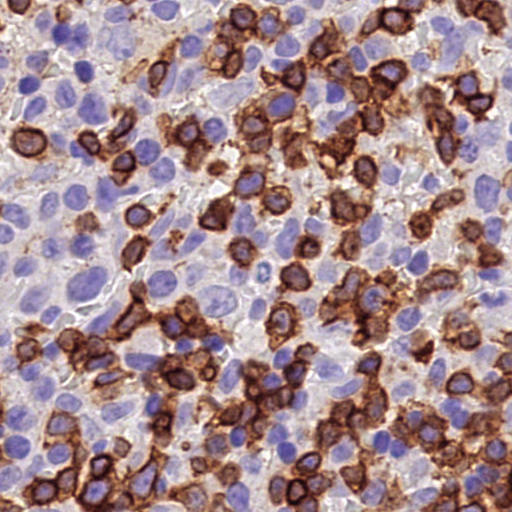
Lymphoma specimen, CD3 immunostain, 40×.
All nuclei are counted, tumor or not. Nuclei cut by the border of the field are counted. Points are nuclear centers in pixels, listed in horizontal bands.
Positive:
(19, 4) (63, 12) (220, 48) (229, 30) (242, 16) (269, 24) (320, 48) (370, 23) (396, 20) (414, 3)
(468, 5) (490, 14) (123, 125) (156, 72) (231, 65) (251, 124) (294, 75) (338, 69) (351, 126) (360, 88)
(373, 121) (380, 92) (389, 70) (427, 95) (443, 116) (468, 84) (479, 103) (27, 141) (88, 142) (123, 163)
(188, 133) (216, 166) (250, 183) (259, 142) (338, 148) (364, 172) (446, 147) (87, 221) (133, 250) (137, 214)
(211, 221) (242, 250) (275, 202) (310, 248) (342, 206) (360, 211) (422, 224) (440, 201) (456, 194) (472, 231)
(133, 316) (186, 309) (296, 276) (328, 312) (348, 287) (371, 299) (387, 277) (439, 279) (458, 318) (489, 257)
(27, 349) (68, 338) (95, 346) (101, 361) (109, 376) (171, 324) (171, 364) (180, 379) (197, 329) (198, 359)
(209, 373) (280, 320) (296, 373) (306, 352) (368, 365) (460, 383) (469, 339) (506, 362) (507, 339) (60, 425)
(120, 446) (162, 421) (215, 444) (230, 414) (247, 411) (253, 389) (259, 426) (267, 404) (285, 396) (327, 434)
(342, 410) (356, 421) (375, 402) (428, 434) (484, 422) (498, 391) (43, 491) (67, 477) (96, 491) (100, 465)
(144, 478) (191, 496) (198, 464) (228, 474) (277, 488) (296, 490) (307, 505) (308, 462) (318, 482) (354, 473)
(373, 491) (445, 506) (448, 453) (471, 508) (486, 473) (495, 449)
49% of the counted nuclei are positive (116 positive).